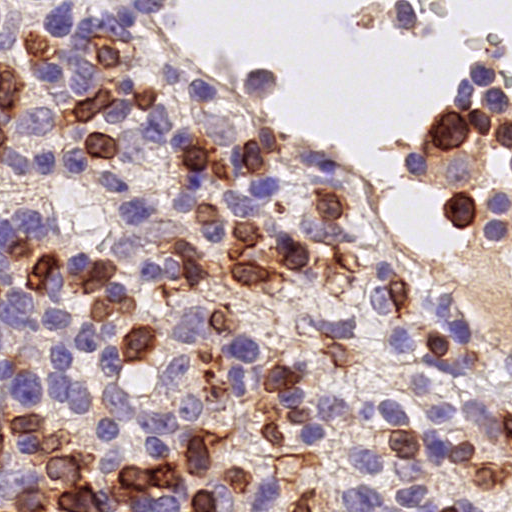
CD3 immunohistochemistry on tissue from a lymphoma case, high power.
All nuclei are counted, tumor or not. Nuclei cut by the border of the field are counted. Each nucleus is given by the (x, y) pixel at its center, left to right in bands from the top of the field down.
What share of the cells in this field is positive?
33% (49 positive).
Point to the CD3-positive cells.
(38, 46); (107, 57); (3, 118); (6, 88); (92, 105); (145, 97); (479, 120); (1, 136); (99, 145); (195, 158)
(252, 157); (266, 139); (449, 131); (504, 134); (20, 249); (186, 249); (206, 214); (246, 233); (329, 207); (460, 209)
(39, 272); (98, 275); (101, 308); (127, 305); (192, 272); (217, 319); (249, 273); (296, 257); (399, 292); (137, 342)
(280, 378); (339, 355); (437, 344); (25, 423); (50, 443); (271, 432); (299, 415); (403, 442); (31, 502); (63, 469)
(78, 501); (122, 493); (134, 475); (164, 475); (197, 456); (202, 501); (236, 478); (288, 467); (485, 478)